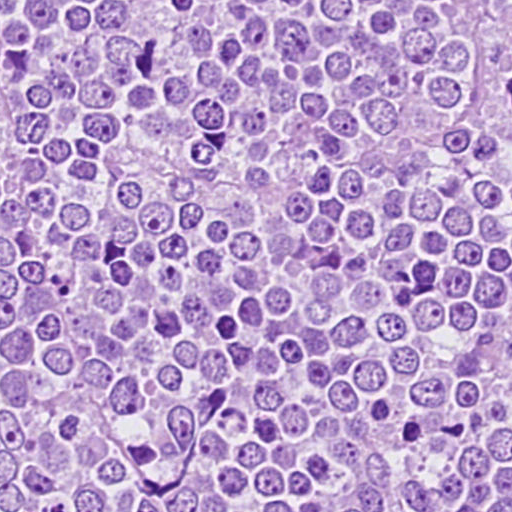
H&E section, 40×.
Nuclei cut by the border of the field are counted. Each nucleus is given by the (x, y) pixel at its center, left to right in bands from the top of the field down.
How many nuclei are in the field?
The field holds 191 nuclei.
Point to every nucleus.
(6, 6); (15, 32); (16, 59); (39, 11); (41, 42); (77, 17); (82, 60); (110, 13); (120, 49); (145, 57)
(182, 4); (199, 38); (230, 49); (238, 11); (254, 32); (292, 38); (325, 35); (335, 8); (358, 39); (382, 21)
(419, 45); (425, 16); (453, 55); (31, 127); (38, 95); (61, 82); (96, 94); (100, 125); (121, 74); (141, 95)
(156, 123); (175, 89); (207, 73); (208, 113); (228, 91); (247, 70); (253, 121); (270, 76); (283, 97); (312, 75)
(313, 104); (337, 64); (342, 121); (362, 85); (381, 115); (392, 81); (444, 91); (509, 85); (33, 168); (57, 149)
(82, 168); (86, 148); (181, 188); (202, 152); (215, 138); (256, 176); (258, 150); (319, 179); (326, 140); (349, 183)
(372, 163); (455, 140); (483, 147); (6, 252); (13, 212); (24, 243); (41, 201); (73, 215); (85, 247); (112, 251)
(124, 231); (129, 193); (143, 253); (156, 216); (172, 246); (189, 215); (217, 230); (240, 213); (244, 245); (298, 206)
(319, 229); (331, 208); (359, 223); (391, 209); (393, 195); (399, 236); (424, 203); (433, 242); (457, 221); (467, 252)
(487, 193); (491, 228); (5, 314); (7, 285); (31, 271); (108, 298); (121, 272); (170, 277); (195, 311); (208, 261)
(222, 296); (244, 277); (249, 310); (278, 299); (317, 309); (326, 284); (328, 260); (357, 263); (368, 293); (391, 269)
(403, 295); (420, 288); (424, 272); (428, 314); (456, 281); (462, 314); (489, 290); (498, 259); (15, 345); (48, 327)
(58, 359); (96, 372); (107, 347); (122, 329); (144, 349); (167, 322); (169, 376); (185, 353); (213, 364); (225, 326)
(239, 353); (265, 359); (290, 350); (315, 341); (317, 373); (344, 363); (347, 330); (369, 374); (390, 326); (404, 359)
(467, 365); (485, 337); (10, 430); (14, 388); (68, 426); (124, 396); (180, 424); (211, 404); (213, 445); (231, 420)
(265, 429); (266, 397); (294, 419); (327, 426); (342, 395); (380, 409); (411, 430); (427, 393); (452, 428); (466, 393)
(474, 419); (497, 410); (500, 443); (7, 467); (11, 498); (36, 481); (88, 501); (111, 470); (124, 501); (141, 453)
(146, 506); (182, 501); (212, 503); (231, 480); (250, 453); (268, 480); (276, 506); (284, 454); (298, 482); (308, 507)
(316, 466); (345, 452); (369, 497); (377, 469); (414, 494); (451, 486); (465, 508); (473, 462); (481, 491); (502, 505)
(503, 479)